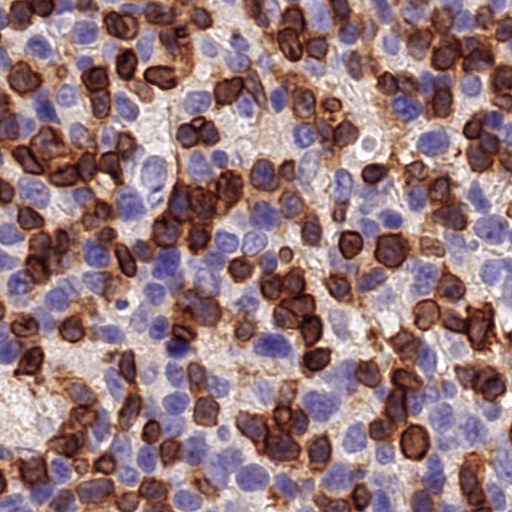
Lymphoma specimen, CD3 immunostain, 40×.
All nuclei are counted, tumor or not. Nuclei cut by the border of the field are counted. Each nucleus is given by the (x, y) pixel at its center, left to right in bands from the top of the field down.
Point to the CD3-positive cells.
(18, 13) (41, 6) (120, 24) (126, 63) (154, 13) (168, 40) (200, 16) (262, 20) (289, 43) (296, 19)
(317, 47) (341, 6) (348, 34) (391, 45) (420, 42) (443, 20) (446, 56) (479, 59) (485, 16) (504, 28)
(8, 127) (23, 76) (95, 78) (101, 104) (140, 89) (162, 76) (198, 120) (228, 90) (254, 85) (305, 104)
(332, 104) (387, 82) (441, 103) (473, 127) (502, 76) (503, 102) (6, 190) (26, 158) (47, 142) (65, 175)
(80, 135) (87, 165) (112, 165) (125, 143) (187, 135) (207, 133) (229, 187) (261, 172) (287, 170) (324, 129)
(345, 133) (374, 171) (417, 169) (439, 190) (476, 159) (489, 141) (505, 159) (30, 218) (40, 245) (61, 239)
(89, 222) (101, 208) (107, 234) (142, 250) (167, 229) (179, 201) (198, 238) (202, 201) (287, 254) (289, 202)
(311, 231) (349, 243) (391, 249) (432, 246) (449, 217) (36, 268) (97, 280) (125, 259) (187, 299) (207, 311)
(238, 267) (270, 286) (284, 316) (294, 279) (299, 303) (338, 286) (365, 284) (379, 273) (426, 314) (451, 286)
(25, 327) (31, 361) (71, 328) (128, 366) (182, 331) (197, 372) (245, 330) (311, 328) (317, 359) (368, 372)
(400, 338) (406, 378) (455, 323) (466, 375) (478, 326) (63, 444) (80, 393) (87, 417) (130, 412) (150, 431)
(206, 410) (250, 426) (281, 413) (301, 421) (380, 427) (396, 407) (414, 441) (493, 388) (2, 481) (32, 470)
(80, 464) (94, 489) (104, 465) (128, 501) (152, 490) (168, 450) (282, 449) (319, 451) (338, 506) (361, 496)
(422, 502) (468, 477)
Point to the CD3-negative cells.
(3, 18) (4, 57) (38, 46) (65, 5) (84, 31) (84, 62) (131, 8) (147, 41) (208, 48) (237, 61)
(238, 42) (317, 12) (382, 10) (410, 12) (452, 4) (465, 20) (497, 4) (44, 107) (65, 94) (125, 105)
(196, 100) (245, 107) (278, 99) (407, 106) (426, 82) (471, 86) (493, 119) (154, 173) (199, 167) (219, 159)
(304, 134) (308, 165) (342, 185) (433, 142) (507, 133) (9, 233) (34, 192) (83, 195) (98, 255) (129, 203)
(224, 239) (254, 242) (263, 215) (369, 227) (393, 220) (417, 197) (477, 197) (490, 228) (7, 260) (20, 281)
(44, 317) (56, 298) (121, 304) (139, 318) (155, 292) (157, 269) (170, 260) (205, 284) (213, 260) (247, 303)
(268, 261) (424, 276) (491, 270) (3, 330) (9, 351) (111, 334) (115, 383) (159, 325) (174, 373) (175, 347)
(273, 345) (426, 362) (102, 426) (120, 444) (172, 423) (177, 402) (196, 447) (217, 385) (223, 432) (321, 404)
(355, 436) (415, 404) (431, 394) (442, 417) (448, 389) (473, 429) (491, 410) (4, 453) (10, 501) (42, 492)
(60, 469) (127, 474) (147, 457) (187, 500) (214, 473) (231, 458) (253, 476) (286, 484) (385, 452) (435, 473)
(496, 496)
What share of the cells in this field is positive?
57%: 132 of 233.